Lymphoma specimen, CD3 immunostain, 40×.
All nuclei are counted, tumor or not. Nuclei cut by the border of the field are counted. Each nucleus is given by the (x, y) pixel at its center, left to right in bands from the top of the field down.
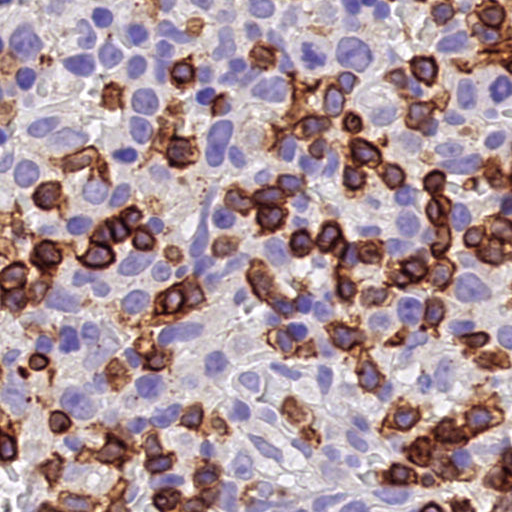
44% of the counted nuclei are positive (111 positive).
Positive:
(7, 63), (195, 26), (261, 57), (442, 12), (484, 33), (489, 12), (7, 111), (111, 96), (174, 106), (182, 71)
(219, 106), (296, 104), (312, 126), (333, 101), (347, 80), (352, 122), (398, 77), (418, 112), (423, 69), (429, 126)
(441, 99), (79, 159), (103, 169), (165, 133), (179, 150), (289, 182), (317, 147), (351, 177), (364, 152), (392, 176)
(434, 181), (469, 184), (6, 219), (7, 247), (46, 251), (47, 194), (97, 255), (100, 233), (117, 228), (131, 215)
(143, 240), (172, 253), (224, 245), (237, 201), (269, 195), (270, 215), (301, 243), (328, 237), (339, 248), (351, 254)
(368, 253), (422, 254), (433, 210), (440, 240), (472, 236), (492, 254), (502, 230), (506, 204), (13, 276), (14, 299)
(39, 290), (172, 301), (195, 297), (260, 279), (282, 306), (345, 288), (371, 295), (400, 278), (413, 267), (433, 311)
(439, 274), (38, 362), (117, 374), (144, 346), (157, 362), (283, 340), (306, 349), (348, 336), (368, 376), (475, 339)
(494, 359), (7, 447), (59, 421), (152, 446), (192, 416), (218, 425), (292, 410), (310, 435), (404, 418), (448, 430)
(477, 417), (46, 508), (52, 468), (75, 502), (111, 451), (117, 489), (117, 506), (157, 463), (166, 498), (194, 504)
(205, 477), (208, 495), (398, 473), (419, 451), (426, 478), (431, 507), (442, 463), (460, 504), (500, 477), (503, 504)
(508, 459)